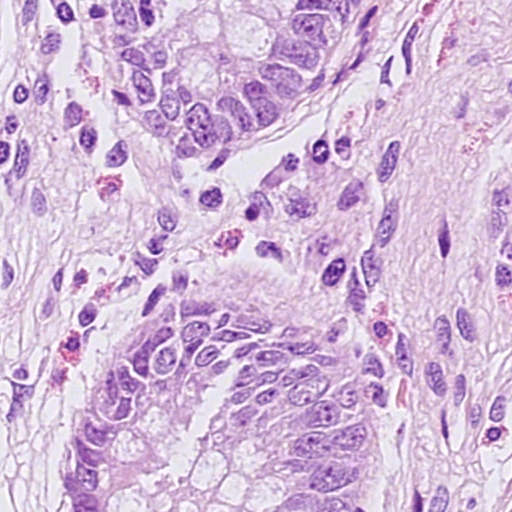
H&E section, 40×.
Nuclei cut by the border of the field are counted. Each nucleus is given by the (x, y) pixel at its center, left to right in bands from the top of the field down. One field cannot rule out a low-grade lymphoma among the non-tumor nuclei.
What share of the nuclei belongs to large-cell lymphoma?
None of the 146 nuclei belongs to large-cell lymphoma.
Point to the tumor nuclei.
None.
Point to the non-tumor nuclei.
(28, 10), (50, 39), (64, 12), (97, 10), (121, 39), (124, 14), (135, 58), (145, 12), (159, 58), (299, 53)
(309, 25), (325, 6), (354, 2), (357, 60), (363, 38), (365, 20), (410, 44), (428, 7), (448, 38), (478, 57)
(10, 123), (19, 93), (42, 87), (71, 115), (89, 78), (120, 98), (143, 86), (154, 123), (169, 103), (184, 94)
(200, 125), (236, 112), (260, 103), (279, 72), (285, 91), (316, 81), (341, 74), (346, 116), (379, 103), (386, 71)
(461, 105), (4, 151), (7, 180), (21, 158), (87, 137), (108, 185), (116, 154), (175, 170), (184, 147), (184, 191)
(219, 159), (222, 128), (282, 171), (319, 151), (342, 147), (388, 162), (38, 201), (156, 243), (166, 218), (210, 198)
(229, 239), (251, 212), (261, 203), (268, 249), (298, 203), (319, 250), (349, 194), (388, 222), (443, 236), (499, 211)
(506, 245), (6, 273), (46, 308), (57, 278), (79, 278), (87, 314), (102, 291), (123, 283), (143, 262), (153, 298)
(167, 313), (179, 280), (196, 307), (222, 319), (333, 271), (354, 292), (370, 265), (502, 275), (20, 373), (43, 360)
(57, 370), (70, 347), (87, 333), (126, 379), (149, 350), (164, 360), (192, 347), (195, 330), (206, 355), (220, 365)
(229, 335), (244, 350), (245, 375), (253, 323), (266, 377), (268, 357), (289, 331), (295, 346), (321, 359), (336, 330)
(357, 348), (372, 365), (379, 328), (403, 354), (434, 378), (441, 332), (465, 325), (14, 411), (21, 391), (95, 432)
(110, 385), (122, 408), (242, 394), (242, 415), (266, 395), (308, 390), (320, 415), (330, 442), (346, 394), (376, 393)
(399, 434), (401, 393), (443, 423), (459, 389), (475, 414), (493, 432), (497, 408), (79, 495), (86, 477), (88, 453)
(301, 464), (309, 503), (333, 477), (416, 502), (438, 500), (470, 502)